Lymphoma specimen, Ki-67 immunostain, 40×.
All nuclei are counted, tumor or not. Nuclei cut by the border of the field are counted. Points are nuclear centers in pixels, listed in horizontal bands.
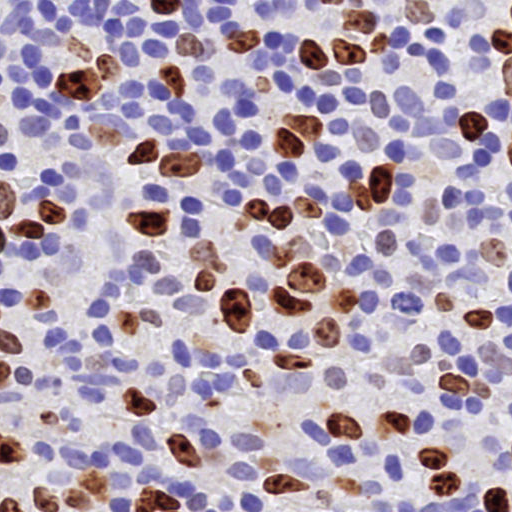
Positive:
(78, 48), (164, 5), (188, 45), (207, 49), (243, 40), (312, 55), (331, 1), (347, 52), (358, 20), (378, 43)
(418, 12), (502, 41), (78, 84), (108, 68), (172, 78), (263, 84), (304, 125), (329, 78), (379, 105), (472, 125)
(507, 76), (2, 134), (104, 134), (144, 152), (180, 164), (287, 144), (363, 135), (380, 184), (509, 152), (1, 240)
(5, 200), (27, 229), (50, 212), (150, 221), (206, 255), (241, 221), (256, 208), (280, 217), (281, 255), (306, 207)
(360, 195), (386, 243), (431, 211), (493, 251), (37, 300), (146, 260), (150, 315), (167, 284), (204, 280), (236, 309)
(287, 302), (306, 278), (342, 300), (419, 283), (444, 300), (478, 318), (3, 371), (9, 343), (23, 375), (128, 322)
(252, 377), (291, 361), (327, 333), (335, 378), (376, 379), (398, 364), (419, 353), (444, 364), (454, 383), (495, 357)
(48, 418), (137, 402), (246, 442), (343, 426), (397, 421), (481, 389), (9, 450), (9, 505), (44, 499), (75, 498)
(93, 482), (154, 501), (183, 450), (197, 501), (268, 463), (282, 484), (348, 485), (433, 458), (444, 483), (495, 500)
Negative:
(14, 17), (25, 24), (30, 54), (44, 36), (47, 9), (63, 24), (76, 6), (87, 16), (101, 9), (114, 27)
(124, 8), (128, 54), (135, 26), (153, 48), (165, 28), (192, 13), (218, 14), (226, 1), (228, 27), (258, 59)
(263, 8), (271, 39), (277, 58), (285, 5), (289, 42), (311, 4), (390, 63), (399, 37), (416, 49), (435, 34)
(437, 61), (454, 17), (478, 63), (479, 44), (17, 73), (21, 97), (33, 125), (41, 77), (46, 108), (59, 99)
(72, 122), (87, 106), (108, 99), (114, 123), (131, 89), (132, 110), (157, 90), (161, 124), (180, 108), (203, 74)
(224, 122), (232, 87), (245, 108), (282, 81), (306, 95), (326, 103), (338, 126), (353, 75), (354, 95), (399, 124)
(408, 101), (428, 126), (444, 90), (450, 115), (498, 109), (8, 161), (51, 177), (71, 170), (79, 139), (176, 143)
(198, 136), (206, 156), (224, 159), (238, 177), (249, 139), (256, 165), (272, 184), (287, 170), (324, 151), (349, 168)
(395, 151), (404, 178), (412, 151), (445, 148), (466, 171), (482, 157), (490, 141), (508, 191), (28, 249), (34, 193)
(50, 243), (66, 193), (79, 219), (154, 193), (190, 205), (190, 226), (232, 197), (262, 246), (314, 192), (334, 224)
(341, 202), (389, 217), (401, 197), (413, 246), (448, 253), (452, 197), (471, 254), (474, 196), (474, 217), (491, 211)
(9, 296), (46, 316), (97, 307), (109, 290), (116, 275), (134, 274), (190, 303), (256, 282), (330, 263), (359, 265)
(368, 301), (382, 278), (406, 303), (426, 261), (466, 274), (504, 313), (509, 281), (47, 381), (54, 336), (70, 346)
(72, 362), (96, 378), (102, 335), (124, 364), (154, 369), (176, 383), (180, 353), (206, 357), (223, 380), (235, 360)
(264, 339), (298, 339), (299, 382), (359, 342), (448, 343), (467, 365), (492, 376), (508, 340), (9, 396), (64, 412)
(74, 424), (91, 393), (144, 437), (193, 421), (201, 387), (209, 438), (316, 432), (369, 447), (413, 386), (423, 422)
(451, 401), (473, 405), (490, 444), (43, 449), (59, 477), (74, 457), (99, 459), (119, 479), (119, 505), (126, 453)
(148, 473), (182, 488), (225, 503), (242, 471), (251, 503), (308, 469), (341, 455), (370, 487), (393, 466), (405, 506)
(433, 507), (460, 503), (503, 462)
33% of the counted nuclei are positive (90 of 273).